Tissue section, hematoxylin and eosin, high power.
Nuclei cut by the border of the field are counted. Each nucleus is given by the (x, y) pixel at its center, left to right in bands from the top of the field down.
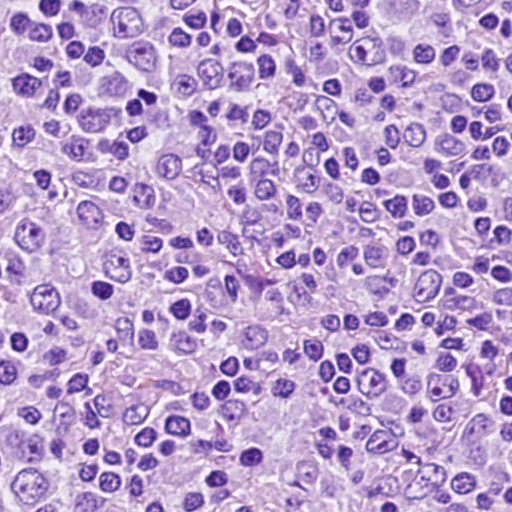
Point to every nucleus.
(19, 23) (41, 32) (41, 63) (49, 6) (65, 30) (74, 49) (76, 5) (93, 15) (94, 56) (126, 22)
(142, 55) (179, 37) (181, 3) (195, 19) (203, 39) (214, 20) (214, 48) (233, 26) (246, 44) (265, 38)
(269, 21) (292, 8) (316, 25) (316, 50) (334, 4) (340, 29) (360, 2) (360, 17) (367, 50) (423, 53)
(439, 18) (449, 54) (468, 1) (470, 60) (489, 21) (489, 59) (505, 27) (506, 5) (509, 63) (25, 84)
(51, 99) (51, 126) (62, 78) (71, 103) (93, 118) (116, 84) (134, 106) (146, 96) (183, 84) (197, 118)
(210, 71) (213, 108) (238, 112) (241, 73) (260, 118) (265, 65) (294, 72) (307, 122) (327, 108) (332, 86)
(346, 118) (362, 96) (377, 83) (380, 115) (388, 102) (401, 75) (450, 102) (458, 124) (475, 110) (482, 92)
(492, 114) (509, 103) (23, 134) (42, 178) (78, 148) (84, 179) (103, 144) (117, 183) (119, 149) (137, 133)
(169, 166) (203, 149) (207, 135) (210, 173) (221, 152) (230, 171) (240, 150) (255, 144) (264, 166) (265, 188)
(272, 141) (292, 149) (309, 179) (311, 156) (319, 140) (332, 167) (350, 157) (370, 175) (383, 155) (392, 135)
(414, 134) (430, 164) (440, 181) (452, 145) (463, 180) (475, 130) (480, 170) (481, 152) (492, 131) (500, 145)
(4, 198) (28, 234) (89, 214) (124, 230) (141, 194) (152, 244) (158, 223) (180, 242) (204, 236) (225, 236)
(235, 248) (237, 193) (250, 215) (252, 231) (292, 230) (294, 207) (313, 210) (319, 255) (334, 192) (350, 204)
(368, 211) (372, 255) (396, 205) (405, 224) (405, 244) (421, 204) (429, 238) (447, 198) (476, 202) (482, 224)
(502, 234) (507, 209) (14, 266) (45, 298) (101, 289) (117, 266) (147, 316) (176, 274) (181, 308) (200, 270)
(214, 292) (231, 286) (273, 294) (286, 259) (299, 295) (304, 258) (308, 280) (346, 256) (356, 268) (376, 319)
(379, 284) (421, 258) (427, 285) (428, 317) (461, 279) (462, 302) (481, 263) (501, 272) (503, 295) (7, 372)
(18, 341) (43, 377) (48, 326) (55, 355) (68, 322) (77, 381) (97, 356) (112, 345) (124, 330) (146, 338)
(183, 342) (198, 321) (218, 323) (230, 366) (253, 336) (260, 358) (291, 356) (313, 348) (327, 370) (331, 321)
(344, 362) (351, 322) (360, 353) (371, 382) (385, 339) (397, 366) (404, 321) (418, 346) (444, 323) (446, 361)
(452, 342) (475, 377) (480, 321) (487, 349) (490, 366) (508, 383) (14, 437) (29, 414) (53, 391) (56, 447)
(61, 417) (89, 416) (91, 445) (103, 405) (135, 414) (145, 436) (167, 446) (170, 386) (177, 425) (199, 400)
(204, 445) (221, 390) (222, 444) (231, 412) (243, 384) (283, 387) (328, 433) (342, 384) (344, 422) (360, 408)
(363, 431) (381, 441) (393, 425) (411, 385) (416, 413) (441, 385) (443, 412) (476, 428) (506, 404) (506, 430)
(29, 485) (31, 449) (47, 508) (87, 502) (88, 472) (109, 480) (112, 457) (130, 456) (135, 485) (147, 461)
(154, 507) (192, 499) (216, 478) (219, 495) (243, 509) (251, 456) (307, 470) (324, 450) (344, 454) (358, 476)
(385, 486) (388, 506) (425, 481) (443, 495) (456, 507) (463, 482) (484, 501) (508, 495)
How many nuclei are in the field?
The field holds 268 nuclei.